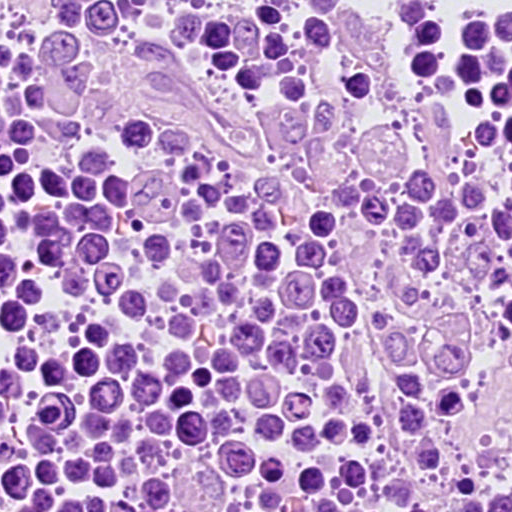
Tissue section, hematoxylin and eosin, high power.
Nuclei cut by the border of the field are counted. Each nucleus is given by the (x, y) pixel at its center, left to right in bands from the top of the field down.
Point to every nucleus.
(4, 54); (9, 34); (18, 21); (27, 35); (57, 48); (69, 13); (101, 17); (123, 28); (127, 9); (137, 1)
(154, 54); (189, 26); (196, 3); (216, 33); (224, 59); (246, 39); (268, 14); (274, 46); (283, 26); (296, 35)
(317, 31); (323, 5); (412, 12); (427, 32); (475, 34); (495, 62); (504, 25); (14, 104); (24, 67); (35, 96)
(77, 77); (160, 81); (248, 77); (248, 96); (285, 66); (291, 88); (292, 124); (302, 69); (324, 115); (357, 84)
(389, 94); (397, 124); (419, 96); (424, 64); (443, 83); (468, 68); (473, 96); (495, 116); (500, 93); (509, 75)
(4, 163); (20, 154); (21, 131); (22, 186); (53, 184); (69, 128); (83, 187); (94, 161); (115, 190); (137, 133)
(149, 190); (173, 140); (191, 173); (203, 160); (223, 165); (227, 180); (267, 188); (299, 173); (366, 184); (393, 186)
(419, 186); (453, 178); (468, 167); (485, 132); (508, 129); (1, 202); (2, 232); (22, 220); (45, 223); (48, 252)
(62, 236); (74, 213); (92, 247); (100, 217); (129, 212); (135, 224); (156, 247); (165, 203); (192, 209); (194, 242)
(197, 230); (206, 245); (208, 192); (211, 227); (233, 240); (235, 203); (263, 218); (286, 216); (291, 238); (310, 255)
(321, 222); (331, 244); (345, 196); (374, 207); (407, 215); (412, 244); (444, 210); (470, 229); (472, 197); (502, 219)
(509, 250); (6, 271); (13, 315); (27, 266); (29, 291); (38, 319); (72, 281); (80, 317); (107, 278); (133, 304)
(167, 290); (185, 300); (204, 299); (210, 270); (226, 292); (264, 310); (266, 256); (299, 290); (315, 313); (332, 288)
(335, 258); (343, 311); (380, 318); (410, 296); (423, 293); (426, 258); (477, 259); (477, 298); (499, 278); (507, 311)
(5, 381); (27, 356); (51, 322); (52, 371); (73, 326); (74, 340); (85, 361); (96, 333); (121, 359); (176, 365)
(180, 324); (201, 353); (201, 375); (222, 360); (246, 339); (255, 362); (281, 357); (291, 320); (305, 369); (321, 341)
(324, 369); (396, 347); (448, 357); (464, 382); (502, 330); (32, 394); (40, 438); (55, 411); (75, 440); (78, 398)
(94, 424); (105, 394); (121, 430); (145, 387); (159, 421); (168, 442); (181, 397); (190, 427); (209, 399); (222, 422)
(229, 388); (259, 393); (269, 426); (298, 405); (303, 437); (334, 428); (335, 396); (361, 431); (362, 385); (368, 399)
(377, 419); (408, 384); (409, 417); (449, 401); (472, 395); (6, 449); (16, 481); (21, 452); (26, 509); (41, 500)
(47, 471); (70, 506); (77, 467); (95, 504); (103, 452); (104, 475); (121, 507); (128, 464); (148, 448); (155, 492)
(161, 460); (176, 452); (212, 482); (232, 507); (238, 460); (270, 500); (271, 468); (297, 505); (311, 480); (326, 506)
(334, 482); (345, 495); (352, 473); (361, 490); (374, 486); (376, 468); (397, 489); (429, 457); (465, 469); (465, 486)
(471, 507); (487, 459); (501, 503)
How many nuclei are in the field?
The field holds 233 nuclei.